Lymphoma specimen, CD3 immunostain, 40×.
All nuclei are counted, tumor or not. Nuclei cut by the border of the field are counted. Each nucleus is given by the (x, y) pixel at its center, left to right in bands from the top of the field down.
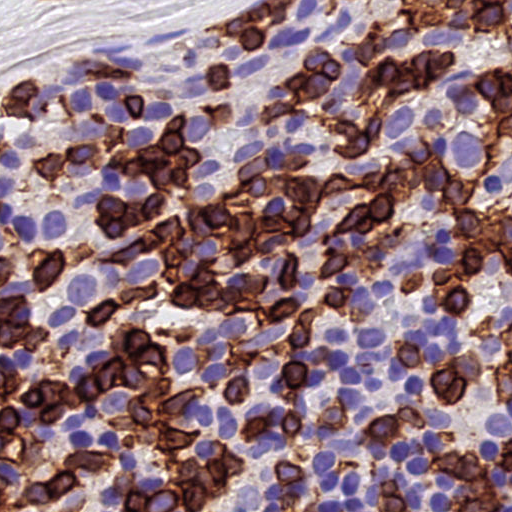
Positive:
(234, 26) (251, 37) (258, 12) (278, 12) (317, 59) (367, 49) (443, 60) (455, 3) (458, 18) (488, 16)
(14, 107) (25, 90) (133, 105) (176, 122) (218, 76) (221, 114) (277, 109) (295, 81) (315, 85) (330, 68)
(373, 125) (386, 73) (400, 87) (420, 67) (486, 87) (502, 103) (505, 126) (506, 83) (51, 164) (81, 153)
(112, 136) (132, 167) (149, 154) (161, 173) (170, 142) (179, 174) (189, 156) (252, 169) (257, 187) (295, 163)
(295, 189) (314, 188) (336, 183) (346, 129) (353, 147) (373, 179) (390, 178) (400, 191) (418, 153) (434, 176)
(453, 191) (466, 148) (112, 206) (115, 227) (127, 253) (152, 203) (166, 227) (200, 228) (214, 214) (242, 231)
(272, 223) (272, 243) (291, 213) (301, 223) (352, 217) (364, 224) (373, 254) (381, 206) (467, 220) (506, 229)
(3, 270) (8, 303) (18, 315) (48, 270) (102, 311) (136, 293) (173, 257) (190, 287) (206, 294) (230, 294)
(255, 283) (282, 309) (288, 272) (332, 264) (335, 297) (412, 282) (440, 276) (457, 299) (471, 260) (492, 263)
(1, 378) (5, 362) (11, 332) (12, 381) (35, 338) (109, 371) (133, 377) (137, 340) (151, 356) (263, 338)
(265, 368) (294, 373) (298, 335) (318, 355) (403, 361) (442, 379) (469, 366) (504, 382) (507, 335) (9, 418)
(32, 396) (52, 391) (53, 413) (72, 399) (88, 388) (121, 423) (138, 410) (143, 435) (177, 402) (178, 438)
(235, 388) (255, 427) (275, 415) (291, 425) (299, 404) (332, 415) (382, 426) (410, 416) (436, 418) (455, 389)
(38, 492) (61, 483) (84, 460) (123, 480) (134, 501) (161, 501) (188, 468) (193, 494) (217, 470) (286, 502)
(288, 471) (389, 487) (390, 503) (446, 461) (467, 467) (473, 506) (507, 462)
51% of the counted nuclei are positive (147 positive).